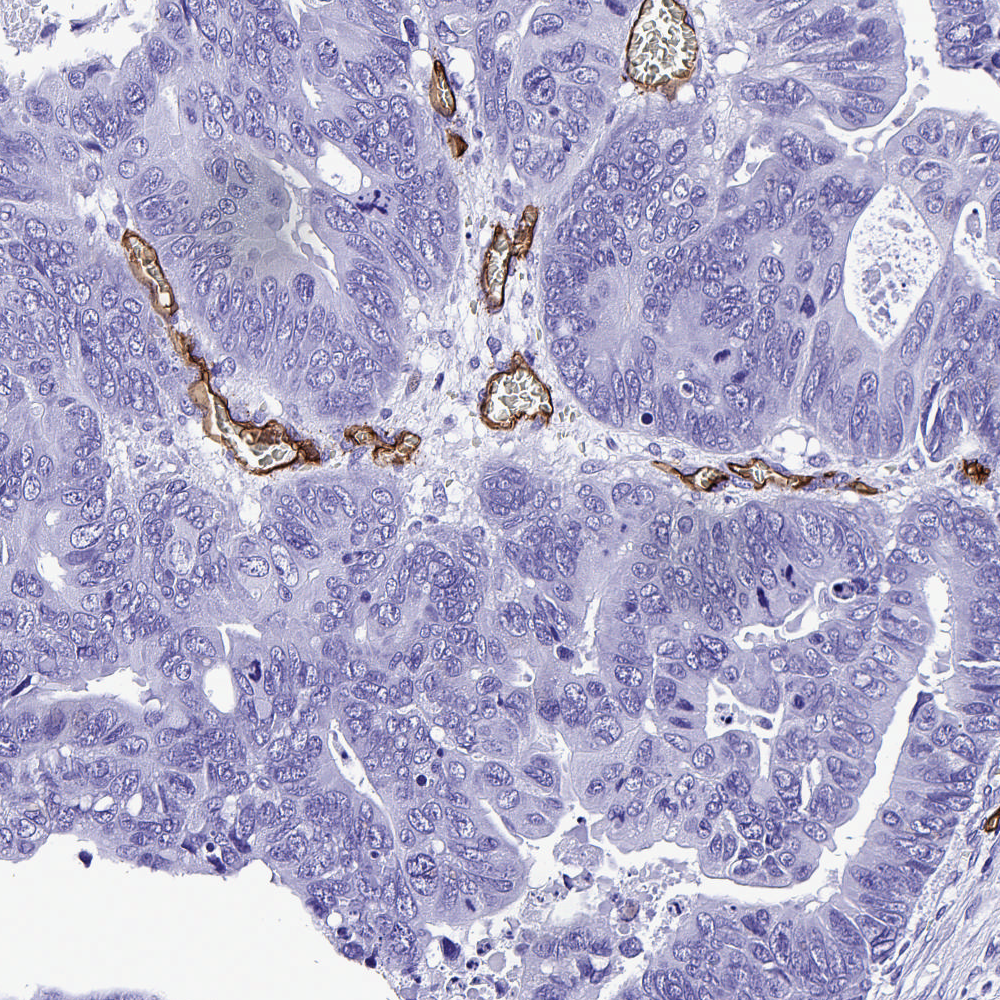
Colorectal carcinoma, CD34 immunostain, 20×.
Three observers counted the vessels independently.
Vessel count, median: 13
Range across observers: 11 to 14
Microvessel density: about 50 per mm²